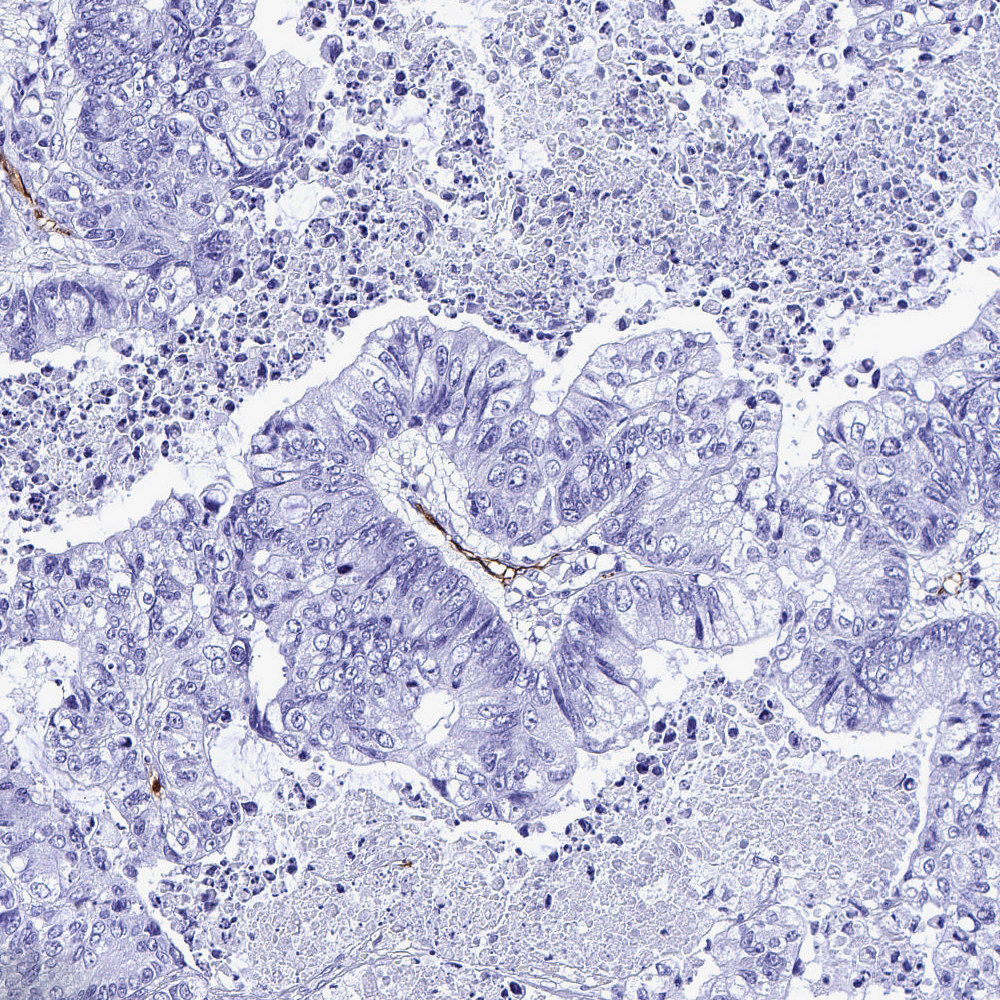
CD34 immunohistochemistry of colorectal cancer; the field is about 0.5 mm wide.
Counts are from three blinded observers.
Vessel count, median: 3
Range across observers: 2 to 6
Microvessel density: about 10 per mm²